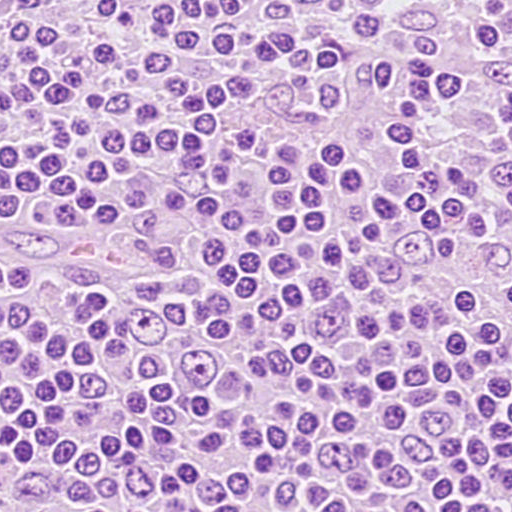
Tissue section, hematoxylin and eosin, high power.
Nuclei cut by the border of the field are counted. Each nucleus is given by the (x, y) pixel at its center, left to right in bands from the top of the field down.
The field holds 265 nuclei.
Nuclei:
(3, 61), (4, 5), (19, 31), (27, 2), (27, 54), (45, 35), (104, 53), (106, 6), (123, 17), (157, 62)
(161, 19), (186, 38), (190, 7), (210, 7), (223, 42), (229, 5), (245, 38), (265, 51), (276, 11), (281, 41)
(298, 58), (308, 1), (326, 59), (334, 4), (365, 24), (367, 1), (417, 19), (423, 45), (487, 34), (494, 5)
(508, 22), (4, 100), (21, 92), (32, 114), (37, 76), (55, 93), (57, 123), (72, 78), (79, 126), (94, 100)
(117, 102), (130, 74), (145, 111), (176, 85), (193, 103), (204, 123), (215, 94), (238, 86), (278, 98), (299, 81)
(301, 116), (328, 95), (363, 73), (382, 73), (407, 107), (418, 88), (419, 68), (447, 83), (498, 71), (505, 112)
(509, 96), (3, 179), (7, 156), (27, 181), (34, 150), (49, 164), (60, 139), (61, 185), (95, 171), (112, 141)
(120, 163), (139, 141), (167, 138), (190, 142), (191, 181), (192, 160), (219, 173), (225, 154), (245, 138), (278, 175)
(287, 152), (317, 173), (331, 155), (350, 180), (363, 133), (399, 132), (399, 182), (410, 157), (427, 181), (454, 175)
(466, 188), (472, 165), (498, 145), (503, 173), (7, 205), (32, 244), (37, 216), (68, 216), (82, 250), (84, 199)
(105, 214), (135, 198), (141, 245), (144, 222), (175, 199), (207, 205), (211, 250), (231, 220), (253, 237), (272, 238)
(282, 197), (286, 223), (305, 250), (310, 196), (314, 221), (331, 254), (353, 244), (354, 212), (370, 230), (385, 207)
(413, 248), (415, 202), (430, 219), (445, 246), (452, 207), (476, 223), (496, 254), (501, 216), (509, 196), (1, 276)
(1, 315), (17, 314), (18, 276), (80, 274), (88, 307), (148, 290), (163, 256), (174, 312), (187, 284), (200, 312)
(218, 303), (227, 274), (245, 286), (249, 262), (269, 309), (281, 263), (292, 294), (319, 288), (358, 277), (377, 295)
(388, 270), (396, 319), (419, 317), (435, 310), (464, 300), (509, 293), (8, 351), (29, 364), (36, 331), (55, 346)
(64, 380), (82, 354), (96, 329), (114, 347), (120, 327), (146, 326), (147, 367), (199, 367), (218, 329), (245, 321)
(257, 365), (277, 361), (287, 330), (300, 352), (302, 383), (321, 366), (328, 322), (363, 366), (367, 326), (384, 353)
(385, 380), (412, 349), (415, 376), (441, 371), (454, 344), (463, 368), (481, 358), (490, 332), (501, 350), (7, 434)
(10, 398), (26, 418), (45, 391), (45, 435), (53, 414), (81, 416), (91, 385), (109, 444), (133, 436), (135, 401)
(160, 392), (160, 434), (163, 414), (182, 402), (199, 405), (210, 443), (224, 419), (228, 384), (247, 420), (251, 437)
(276, 437), (286, 409), (300, 444), (306, 422), (322, 391), (343, 422), (348, 389), (363, 396), (393, 416), (421, 396)
(435, 421), (449, 446), (451, 397), (486, 406), (498, 386), (499, 431), (510, 411), (2, 458), (22, 451), (32, 484)
(63, 452), (79, 491), (87, 464), (106, 487), (127, 458), (137, 481), (168, 483), (175, 506), (186, 473), (210, 491)
(227, 508), (238, 482), (263, 462), (285, 492), (304, 470), (317, 495), (333, 507), (337, 457), (356, 482), (360, 449)
(377, 497), (381, 458), (396, 476), (412, 507), (416, 448), (430, 473), (442, 488), (451, 506), (458, 464), (469, 485)
(477, 451), (477, 508), (494, 472), (503, 450), (507, 479)